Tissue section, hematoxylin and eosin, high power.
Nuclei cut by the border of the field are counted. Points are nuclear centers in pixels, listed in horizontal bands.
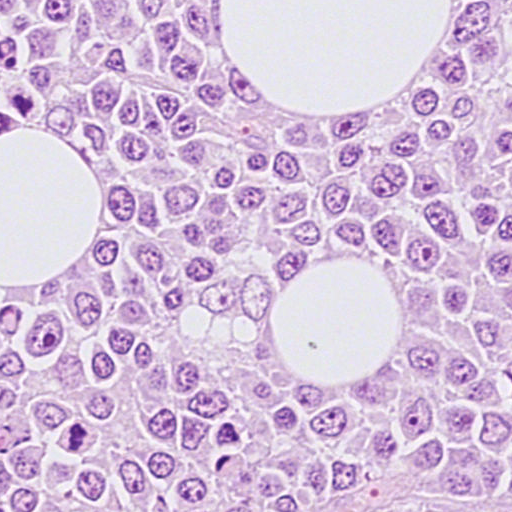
The field holds 124 nuclei.
Nuclei:
(6, 4) (7, 52) (20, 22) (42, 41) (56, 9) (83, 26) (116, 60) (151, 6) (166, 34) (196, 20)
(471, 20) (482, 49) (5, 122) (21, 104) (41, 75) (59, 119) (105, 96) (128, 111) (151, 122) (167, 105)
(181, 68) (182, 126) (211, 93) (243, 86) (349, 124) (424, 101) (452, 68) (461, 107) (95, 135) (133, 146)
(192, 151) (223, 178) (255, 141) (257, 162) (285, 165) (294, 135) (349, 153) (381, 186) (405, 143) (424, 185)
(438, 129) (464, 148) (505, 142) (105, 251) (121, 203) (146, 209) (180, 199) (192, 233) (213, 225) (218, 204)
(220, 245) (249, 197) (289, 206) (306, 232) (335, 198) (351, 232) (382, 233) (422, 252) (440, 219) (479, 192)
(485, 213) (506, 227) (9, 318) (49, 287) (86, 308) (105, 282) (132, 312) (133, 283) (149, 256) (174, 298)
(198, 269) (217, 296) (255, 296) (290, 264) (455, 298) (499, 262) (10, 362) (43, 334) (69, 370) (102, 365)
(121, 341) (142, 354) (159, 377) (184, 377) (422, 356) (460, 370) (486, 331) (509, 370) (5, 439) (7, 399)
(49, 414) (76, 435) (100, 405) (163, 424) (192, 432) (207, 402) (226, 434) (261, 389) (285, 417) (307, 395)
(329, 421) (371, 388) (383, 443) (417, 418) (459, 419) (479, 389) (493, 429) (3, 478) (22, 500) (24, 464)
(90, 484) (131, 476) (159, 505) (160, 463) (191, 489) (222, 462) (241, 507) (270, 484) (285, 504) (317, 480)
(342, 474) (429, 454) (460, 483) (492, 472)